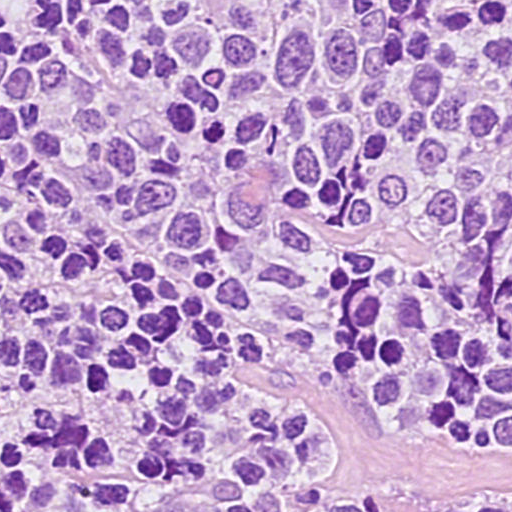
Tissue section, hematoxylin and eosin, high power.
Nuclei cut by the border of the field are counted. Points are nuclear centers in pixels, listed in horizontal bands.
The field holds 190 nuclei.
Nuclei:
(1, 21), (6, 43), (34, 52), (48, 14), (67, 45), (72, 9), (82, 27), (98, 1), (111, 46), (117, 16)
(139, 63), (155, 35), (176, 13), (192, 47), (239, 49), (240, 15), (293, 58), (341, 52), (361, 5), (372, 26)
(382, 56), (394, 23), (399, 5), (417, 11), (417, 44), (444, 54), (456, 20), (490, 12), (499, 51), (2, 65)
(6, 123), (17, 83), (28, 114), (51, 73), (89, 119), (164, 65), (181, 116), (197, 93), (214, 77), (249, 127)
(252, 80), (294, 117), (316, 103), (344, 103), (367, 94), (387, 113), (412, 124), (425, 83), (449, 111), (482, 120)
(1, 166), (18, 153), (24, 173), (35, 179), (46, 143), (93, 150), (97, 176), (121, 155), (143, 134), (161, 166)
(172, 152), (213, 132), (235, 158), (271, 140), (306, 166), (335, 141), (341, 175), (374, 145), (392, 189), (430, 154)
(467, 177), (4, 203), (16, 236), (36, 221), (54, 245), (55, 192), (74, 217), (91, 255), (95, 235), (104, 201)
(113, 251), (123, 194), (126, 214), (153, 196), (184, 229), (225, 238), (243, 211), (293, 236), (296, 197), (329, 192)
(340, 211), (359, 211), (442, 205), (472, 218), (492, 241), (501, 207), (11, 266), (33, 300), (73, 265), (88, 312)
(113, 317), (123, 275), (141, 293), (142, 270), (167, 290), (175, 260), (191, 305), (202, 279), (204, 256), (213, 318)
(232, 293), (281, 275), (295, 313), (338, 278), (358, 261), (358, 283), (366, 310), (386, 275), (411, 312), (423, 280)
(450, 295), (485, 294), (504, 289), (9, 350), (25, 382), (35, 357), (64, 368), (82, 351), (95, 376), (120, 357)
(138, 342), (148, 322), (160, 375), (168, 322), (200, 333), (211, 364), (222, 337), (248, 348), (280, 378), (300, 337)
(325, 378), (343, 338), (344, 360), (367, 346), (390, 351), (446, 342), (461, 383), (474, 351), (499, 378), (502, 327)
(503, 349), (36, 438), (44, 418), (70, 432), (125, 395), (146, 424), (172, 409), (184, 385), (190, 421), (193, 439)
(204, 399), (226, 391), (258, 417), (294, 425), (357, 405), (386, 390), (441, 412), (459, 430), (481, 437), (490, 407)
(503, 430), (4, 502), (10, 455), (15, 482), (43, 493), (66, 458), (97, 453), (111, 493), (149, 465), (166, 459)
(194, 467), (227, 490), (238, 508), (248, 470), (268, 502), (271, 456), (301, 451), (308, 496), (344, 508), (369, 503)